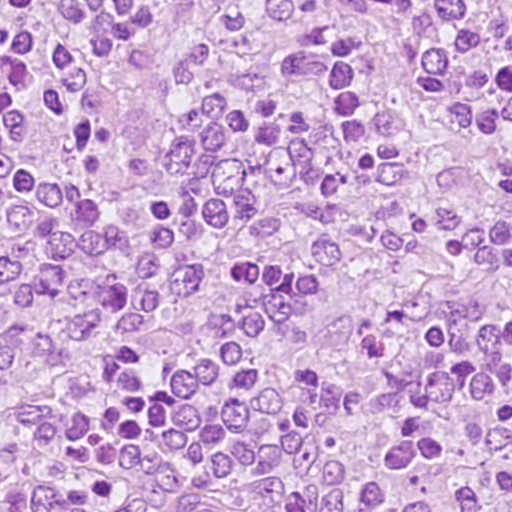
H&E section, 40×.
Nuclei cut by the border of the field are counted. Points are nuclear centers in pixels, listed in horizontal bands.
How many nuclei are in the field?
The field holds 198 nuclei.
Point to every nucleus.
(3, 35) (19, 2) (21, 42) (61, 57) (71, 10) (94, 4) (100, 44) (104, 19) (121, 30) (123, 6)
(139, 58) (142, 16) (199, 53) (232, 21) (278, 8) (308, 5) (316, 34) (344, 45) (360, 5) (382, 0)
(402, 4) (421, 22) (434, 61) (449, 8) (466, 39) (497, 27) (508, 42) (4, 100) (13, 69) (13, 123)
(52, 101) (74, 79) (90, 101) (182, 72) (191, 115) (213, 105) (236, 120) (248, 81) (265, 106) (297, 123)
(301, 64) (340, 75) (345, 103) (388, 123) (429, 83) (461, 113) (478, 79) (487, 119) (504, 78) (507, 110)
(5, 165) (23, 180) (82, 132) (90, 163) (102, 135) (138, 166) (179, 155) (190, 185) (212, 136) (228, 182)
(254, 162) (267, 133) (286, 161) (311, 173) (318, 133) (331, 183) (352, 129) (366, 162) (386, 151) (389, 172)
(452, 176) (505, 168) (505, 185) (19, 216) (44, 226) (48, 194) (61, 245) (71, 192) (84, 212) (93, 242)
(118, 237) (160, 209) (163, 237) (188, 207) (191, 228) (215, 213) (265, 226) (318, 211) (325, 250) (382, 212)
(390, 239) (410, 245) (419, 225) (446, 219) (453, 247) (472, 237) (486, 255) (500, 231) (8, 268) (24, 294)
(44, 287) (53, 270) (80, 287) (114, 297) (143, 298) (146, 265) (185, 279) (244, 272) (244, 301) (271, 274)
(276, 307) (285, 283) (307, 284) (416, 306) (451, 313) (507, 256) (5, 356) (13, 334) (49, 350) (83, 324)
(109, 368) (126, 354) (129, 321) (129, 380) (166, 370) (183, 383) (206, 371) (220, 324) (230, 353) (244, 378)
(253, 324) (306, 377) (334, 331) (372, 346) (434, 336) (457, 343) (462, 371) (487, 337) (493, 361) (504, 373)
(507, 332) (10, 447) (31, 412) (46, 432) (77, 426) (94, 438) (110, 417) (129, 429) (134, 403) (156, 415)
(161, 397) (174, 438) (186, 417) (210, 432) (234, 414) (267, 401) (284, 424) (299, 417) (309, 394) (319, 417)
(328, 442) (330, 395) (351, 399) (410, 425) (428, 447) (434, 389) (472, 432) (480, 385) (497, 437) (504, 411)
(15, 499) (46, 498) (77, 496) (77, 509) (78, 452) (101, 487) (105, 453) (129, 455) (133, 506) (150, 462)
(162, 485) (188, 502) (195, 452) (200, 481) (220, 464) (242, 452) (266, 458) (270, 490) (293, 502) (300, 450)
(311, 496) (331, 500) (333, 472) (370, 494) (399, 454) (416, 506) (466, 498) (503, 479)